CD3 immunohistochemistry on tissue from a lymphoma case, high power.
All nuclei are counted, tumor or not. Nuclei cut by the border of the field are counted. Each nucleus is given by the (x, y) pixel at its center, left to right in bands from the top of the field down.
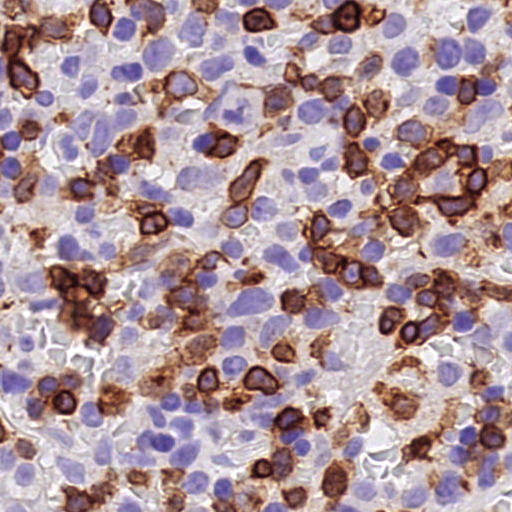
Positive:
(11, 42), (13, 7), (53, 27), (99, 15), (153, 16), (205, 5), (257, 19), (323, 24), (344, 13), (375, 16)
(21, 75), (276, 101), (291, 73), (309, 82), (331, 87), (354, 120), (368, 67), (375, 103), (465, 91), (24, 187)
(29, 130), (82, 188), (143, 145), (224, 146), (244, 182), (355, 158), (404, 189), (411, 132), (428, 159), (465, 155)
(476, 179), (145, 207), (152, 223), (234, 216), (319, 227), (401, 221), (452, 204), (62, 277), (76, 292), (93, 283)
(175, 263), (185, 296), (209, 260), (292, 301), (328, 261), (351, 271), (370, 274), (389, 319), (416, 280), (426, 298)
(444, 284), (69, 380), (102, 328), (192, 321), (200, 344), (207, 379), (260, 380), (283, 353), (408, 332), (428, 326)
(1, 431), (33, 407), (47, 387), (63, 402), (289, 417), (322, 417), (402, 405), (420, 447), (492, 436), (25, 448)
(76, 500), (136, 477), (172, 473), (176, 501), (261, 467), (280, 463), (294, 496), (334, 480)
38% of the counted nuclei are positive (78 positive).